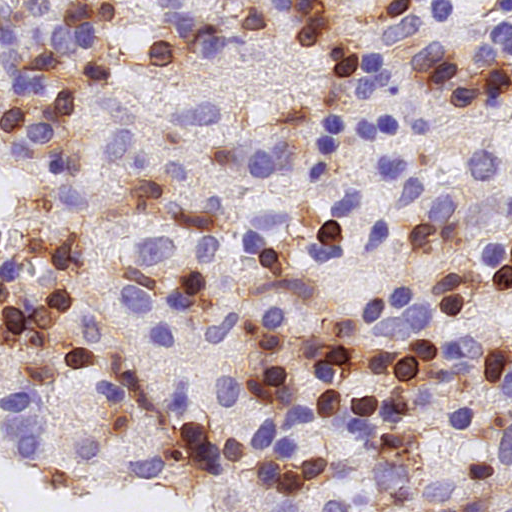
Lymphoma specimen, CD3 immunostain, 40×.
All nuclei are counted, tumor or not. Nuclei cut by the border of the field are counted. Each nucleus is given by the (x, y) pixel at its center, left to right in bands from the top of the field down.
Positive:
(43, 61) (78, 12) (106, 11) (161, 53) (254, 21) (303, 5) (307, 36) (316, 20) (336, 53) (397, 7)
(11, 119) (64, 102) (96, 71) (294, 119) (333, 94) (346, 66) (443, 73) (463, 96) (496, 83) (74, 163)
(151, 189) (171, 138) (221, 156) (63, 253) (196, 220) (329, 232) (420, 234) (447, 232) (458, 241) (3, 293)
(13, 319) (42, 317) (58, 300) (138, 277) (192, 283) (267, 256) (275, 269) (287, 287) (447, 283) (451, 304)
(503, 277) (37, 338) (39, 372) (78, 357) (115, 361) (128, 379) (249, 326) (267, 340) (275, 375) (311, 347)
(337, 355) (345, 327) (381, 362) (406, 368) (424, 349) (495, 365) (118, 423) (150, 406) (193, 432) (258, 390)
(328, 402) (364, 405) (390, 440) (398, 405) (499, 420) (212, 459) (233, 449) (268, 471) (290, 482) (312, 467)
(480, 470)
Negative:
(7, 35) (10, 61) (18, 15) (37, 6) (63, 40) (84, 34) (169, 3) (180, 20) (209, 46) (281, 3)
(371, 62) (401, 28) (427, 57) (440, 9) (483, 55) (502, 36) (505, 5) (28, 85) (199, 114) (333, 123)
(372, 83) (387, 124) (393, 90) (420, 126) (21, 149) (39, 132) (56, 163) (117, 145) (139, 161) (175, 170)
(261, 164) (282, 154) (317, 170) (325, 143) (366, 130) (390, 167) (483, 164) (71, 195) (154, 249) (206, 248)
(214, 202) (252, 242) (269, 220) (322, 252) (345, 202) (376, 235) (408, 192) (442, 209) (492, 253) (9, 270)
(136, 298) (178, 301) (272, 317) (373, 309) (400, 296) (416, 316) (90, 329) (160, 334) (221, 328) (324, 372)
(390, 328) (451, 350) (462, 367) (469, 346) (507, 383) (15, 400) (27, 444) (86, 446) (109, 389) (179, 399)
(226, 390) (263, 434) (285, 395) (285, 446) (298, 415) (361, 428) (388, 412) (423, 397) (461, 417) (506, 446)
(147, 467) (286, 506) (334, 506) (341, 469) (360, 498) (385, 475) (438, 490) (475, 506)
45% of the counted nuclei are positive (71 of 159).